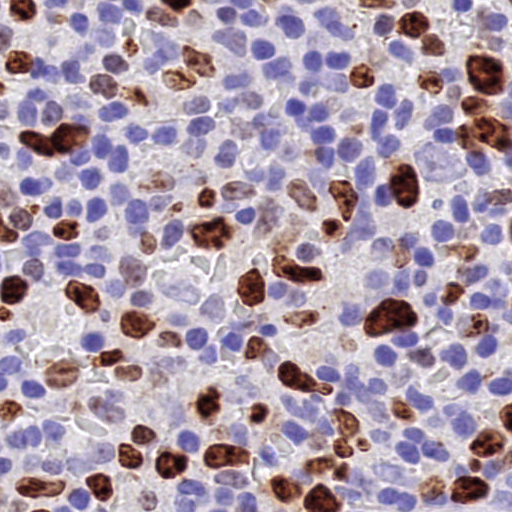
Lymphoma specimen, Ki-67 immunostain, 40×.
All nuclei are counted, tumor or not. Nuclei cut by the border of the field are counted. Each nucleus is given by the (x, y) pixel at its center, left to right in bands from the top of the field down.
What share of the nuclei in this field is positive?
35% (92 positive).
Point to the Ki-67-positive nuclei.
(18, 61); (23, 9); (115, 63); (130, 47); (160, 16); (176, 3); (193, 18); (198, 61); (376, 3); (383, 24)
(409, 2); (413, 24); (431, 45); (102, 84); (135, 97); (179, 79); (361, 74); (430, 81); (452, 94); (474, 105)
(485, 73); (37, 142); (68, 136); (157, 182); (236, 190); (244, 128); (404, 185); (464, 136); (492, 131); (6, 194)
(6, 232); (21, 218); (66, 229); (147, 242); (176, 207); (206, 197); (212, 233); (266, 217); (301, 195); (306, 251)
(332, 227); (342, 196); (400, 254); (464, 250); (499, 195); (4, 313); (12, 289); (33, 268); (81, 295); (131, 270)
(251, 287); (295, 270); (301, 317); (389, 317); (452, 293); (60, 373); (110, 357); (127, 373); (135, 323); (169, 338)
(255, 347); (300, 379); (421, 356); (478, 325); (9, 410); (105, 410); (141, 434); (207, 403); (259, 412); (317, 440)
(346, 422); (362, 444); (401, 410); (486, 441); (506, 415); (39, 486); (40, 510); (100, 485); (129, 456); (147, 498)
(171, 463); (225, 455); (232, 478); (289, 484); (318, 464); (321, 500); (340, 471); (342, 448); (431, 486); (468, 490)
(474, 464); (506, 461)